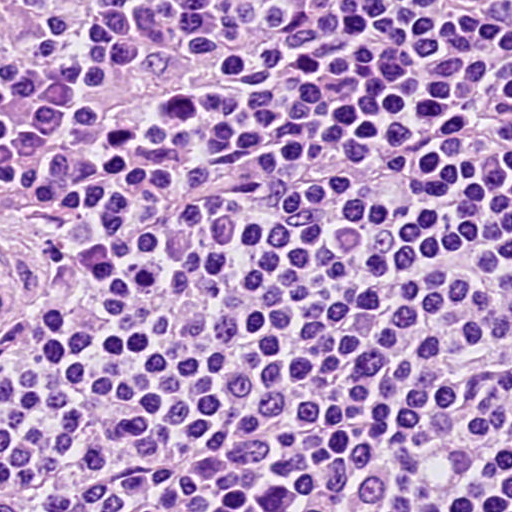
Tissue section, hematoxylin and eosin, high power.
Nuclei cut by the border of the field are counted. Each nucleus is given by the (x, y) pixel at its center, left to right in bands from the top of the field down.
Nuclei:
(30, 1); (46, 47); (55, 25); (98, 52); (99, 34); (112, 2); (115, 20); (123, 52); (144, 17); (155, 35)
(155, 63); (164, 8); (190, 20); (193, 3); (201, 45); (223, 5); (229, 27); (245, 12); (271, 57); (274, 16)
(295, 22); (301, 38); (317, 4); (327, 22); (329, 48); (348, 5); (353, 23); (362, 55); (372, 6); (382, 22)
(388, 52); (397, 35); (404, 14); (405, 58); (422, 25); (423, 2); (425, 46); (447, 28); (459, 42); (468, 23)
(488, 31); (499, 10); (506, 40); (2, 127); (7, 71); (22, 87); (46, 118); (58, 94); (71, 72); (85, 115)
(93, 75); (181, 106); (210, 101); (229, 105); (232, 64); (241, 116); (255, 77); (260, 98); (264, 116); (291, 82)
(299, 110); (307, 64); (309, 92); (321, 108); (337, 66); (345, 114); (363, 69); (368, 105); (373, 86); (392, 70)
(393, 102); (408, 87); (428, 107); (438, 89); (448, 67); (451, 124); (461, 89); (474, 70); (501, 106); (505, 71)
(508, 89); (4, 152); (6, 174); (27, 142); (28, 177); (58, 165); (82, 136); (82, 170); (114, 164); (117, 136)
(135, 175); (154, 134); (157, 154); (160, 178); (180, 137); (198, 175); (214, 145); (223, 131); (231, 156); (246, 139)
(246, 186); (267, 161); (275, 191); (288, 128); (291, 151); (314, 150); (331, 132); (338, 183); (355, 150); (364, 190)
(365, 130); (396, 162); (398, 134); (415, 186); (418, 143); (429, 162); (435, 187); (450, 173); (451, 146); (467, 168)
(474, 191); (492, 174); (506, 130); (508, 158); (43, 193); (54, 252); (71, 198); (79, 232); (93, 195); (109, 221)
(116, 202); (120, 247); (147, 242); (148, 213); (149, 196); (178, 243); (190, 214); (213, 204); (222, 229); (232, 206)
(251, 233); (277, 235); (291, 201); (300, 218); (311, 233); (314, 194); (323, 255); (348, 238); (352, 210); (378, 213)
(383, 241); (400, 210); (409, 231); (426, 218); (429, 246); (451, 241); (466, 209); (467, 229); (492, 230); (499, 203)
(506, 249); (507, 221); (26, 275); (53, 319); (65, 275); (86, 317); (92, 256); (100, 269); (113, 305); (118, 286)
(141, 312); (143, 277); (179, 280); (191, 261); (206, 287); (214, 262); (231, 302); (253, 279); (268, 260); (273, 295)
(278, 318); (287, 278); (298, 256); (298, 292); (314, 309); (317, 280); (324, 292); (337, 269); (337, 311); (349, 294)
(367, 299); (375, 264); (403, 316); (404, 256); (410, 290); (432, 301); (434, 277); (458, 288); (480, 299); (488, 261)
(505, 282); (11, 333); (28, 378); (37, 334); (37, 359); (52, 380); (53, 350); (75, 371); (79, 341); (110, 368)
(113, 344); (126, 322); (137, 341); (141, 381); (155, 362); (162, 324); (169, 383); (176, 348); (186, 365); (197, 322)
(215, 362); (224, 329); (253, 359); (254, 321); (268, 343); (270, 374); (300, 368); (312, 328); (322, 344); (329, 364)
(347, 344); (363, 323); (368, 362); (387, 337); (402, 370); (426, 378); (427, 347); (471, 330); (501, 325); (505, 380)
(3, 439); (5, 390); (14, 417); (29, 400); (33, 435); (57, 398); (62, 443); (71, 420); (101, 384); (121, 429)
(123, 391); (136, 424); (146, 446); (150, 401); (160, 433); (177, 412); (196, 428); (203, 384); (208, 405); (215, 440)
(231, 415); (239, 385); (246, 423); (270, 403); (285, 439); (308, 411); (311, 442); (333, 415); (339, 440); (351, 410)
(358, 393); (377, 429); (380, 411); (388, 386); (397, 437); (406, 417); (415, 397); (421, 437); (441, 424); (444, 396)
(477, 384); (477, 425); (487, 400); (497, 416); (3, 471); (5, 508); (19, 458); (26, 476); (46, 465); (55, 503)
(94, 460); (94, 492); (111, 504); (130, 471); (134, 484); (161, 475); (168, 498); (187, 484); (196, 504); (206, 467)
(227, 481); (233, 498); (247, 477); (248, 450); (275, 498); (289, 464); (304, 484); (319, 455); (335, 475); (360, 454)
(371, 489); (401, 504); (402, 482); (406, 461); (421, 491); (429, 508); (460, 460); (461, 505); (475, 490); (488, 469)
(494, 504); (504, 458); (507, 486)
The field holds 323 nuclei.